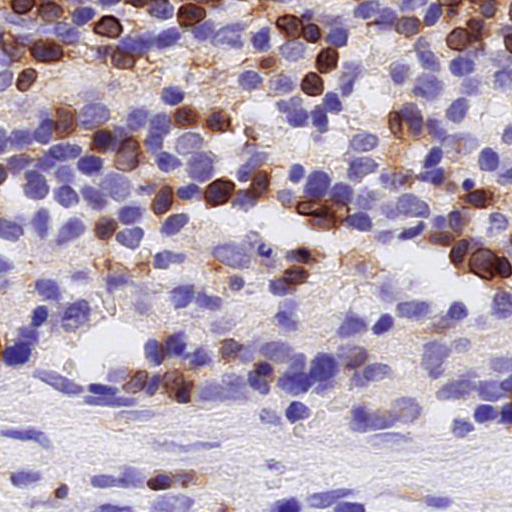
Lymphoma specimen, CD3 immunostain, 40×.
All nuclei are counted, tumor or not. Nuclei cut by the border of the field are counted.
About 27% of the roughly 190 nuclei counted are positive.